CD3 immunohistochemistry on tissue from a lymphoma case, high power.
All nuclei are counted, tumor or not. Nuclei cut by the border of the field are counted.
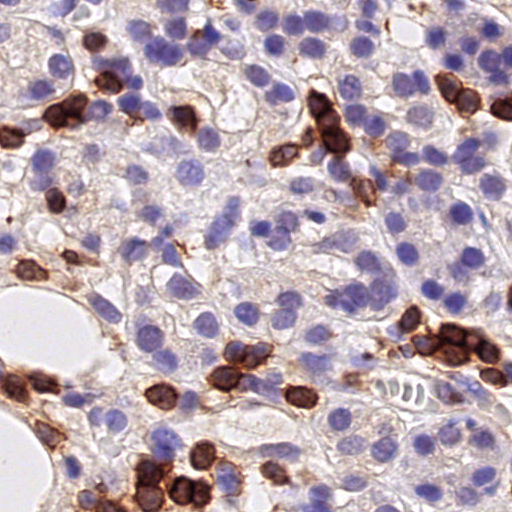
About 25% of the roughly 160 nuclei counted are positive.